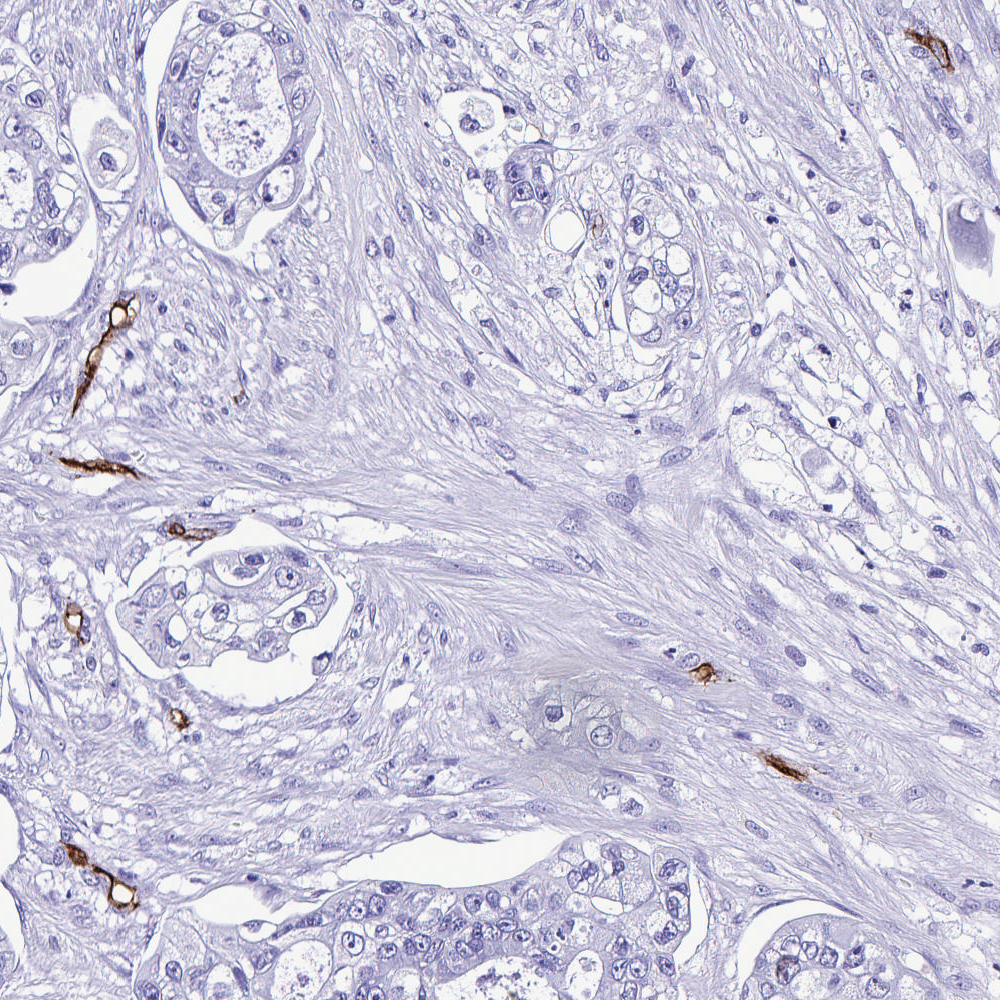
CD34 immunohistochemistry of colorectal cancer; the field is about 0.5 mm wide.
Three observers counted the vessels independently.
The field holds about 10 CD34-positive vessels, or roughly 40 per mm². The observers' counts ran from 9 to 11.